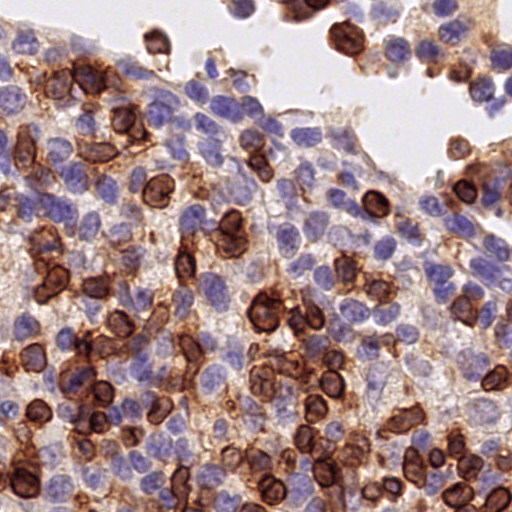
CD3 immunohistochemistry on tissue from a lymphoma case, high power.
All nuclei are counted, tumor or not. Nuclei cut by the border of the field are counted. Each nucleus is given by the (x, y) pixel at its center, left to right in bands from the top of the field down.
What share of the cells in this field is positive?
40% (76 positive).
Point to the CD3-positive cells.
(156, 41); (294, 10); (317, 3); (346, 38); (58, 83); (90, 78); (122, 119); (459, 71); (23, 147); (39, 178)
(96, 151); (158, 191); (260, 166); (458, 147); (465, 190); (8, 202); (45, 243); (228, 244); (231, 223); (375, 204)
(405, 226); (52, 283); (97, 285); (156, 318); (185, 265); (264, 312); (313, 315); (344, 268); (379, 290); (463, 311)
(8, 363); (38, 364); (76, 382); (84, 342); (119, 323); (141, 347); (176, 380); (189, 348); (262, 380); (292, 363)
(296, 320); (333, 359); (495, 378); (38, 410); (99, 422); (103, 391); (130, 434); (160, 409); (304, 436); (314, 408)
(332, 384); (359, 439); (405, 419); (454, 442); (24, 482); (80, 499); (85, 449); (180, 486); (205, 497); (231, 457)
(252, 507); (257, 459); (271, 489); (287, 459); (322, 448); (323, 474); (349, 455); (371, 490); (392, 485); (413, 467)
(435, 457); (457, 495); (468, 508); (470, 465); (497, 499); (504, 460)